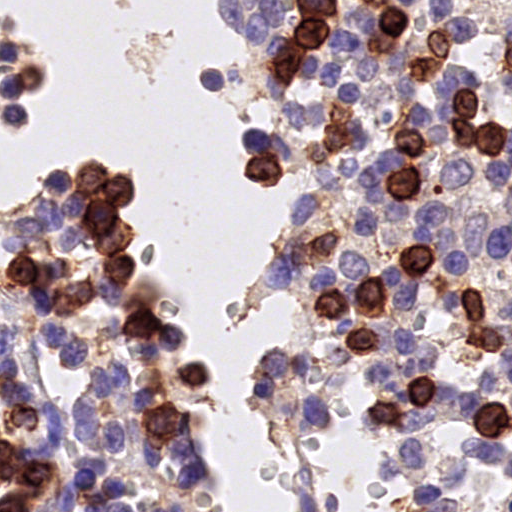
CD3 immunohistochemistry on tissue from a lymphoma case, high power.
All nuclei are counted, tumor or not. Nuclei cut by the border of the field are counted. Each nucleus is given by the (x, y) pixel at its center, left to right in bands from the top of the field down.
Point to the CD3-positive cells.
(287, 62) (312, 33) (318, 6) (375, 2) (392, 21) (438, 43) (508, 57) (30, 76) (340, 114) (424, 68)
(464, 103) (90, 177) (119, 190) (262, 170) (317, 154) (334, 137) (402, 183) (411, 141) (463, 133) (491, 137)
(100, 217) (116, 240) (295, 253) (325, 244) (21, 270) (56, 267) (71, 296) (120, 267) (330, 302) (370, 294)
(416, 258) (472, 304) (142, 323) (194, 374) (362, 339) (490, 340) (23, 417) (161, 421) (383, 412) (421, 391)
(490, 418) (4, 449) (5, 469) (11, 504) (36, 473)
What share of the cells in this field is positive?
28% (45 positive).